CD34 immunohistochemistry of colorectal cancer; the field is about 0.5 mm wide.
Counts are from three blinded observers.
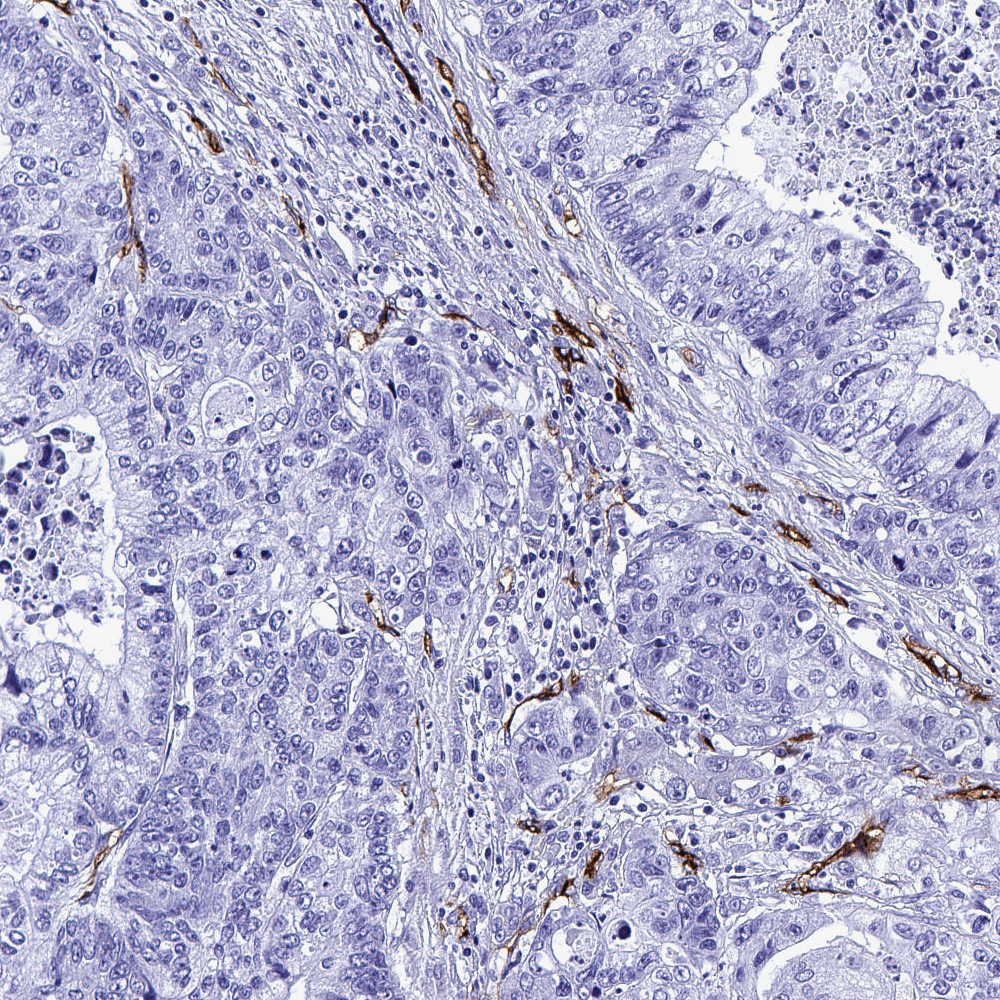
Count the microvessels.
About 41 (median of the three counts; range 14 to 44).